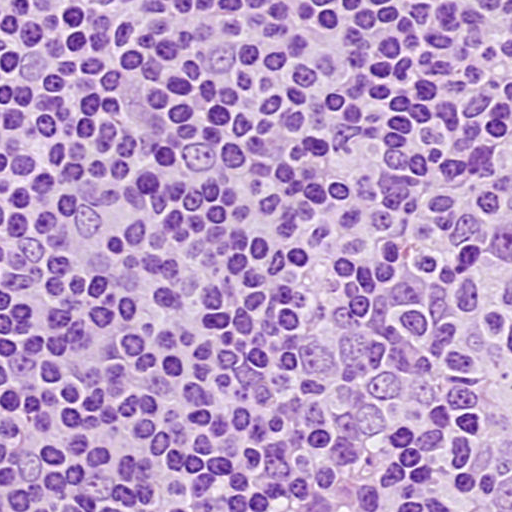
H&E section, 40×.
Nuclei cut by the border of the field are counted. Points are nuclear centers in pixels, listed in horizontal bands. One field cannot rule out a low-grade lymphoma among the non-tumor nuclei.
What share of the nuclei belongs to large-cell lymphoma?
None of the 397 nuclei belongs to large-cell lymphoma.
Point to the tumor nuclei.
None.
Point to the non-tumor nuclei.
(1, 44); (8, 60); (9, 23); (19, 6); (30, 33); (41, 4); (50, 21); (53, 47); (72, 16); (76, 40)
(97, 19); (98, 40); (100, 1); (123, 32); (130, 59); (146, 40); (152, 5); (157, 26); (172, 45); (183, 5)
(200, 56); (202, 31); (204, 4); (221, 58); (230, 4); (231, 26); (247, 53); (255, 19); (274, 60); (275, 29)
(278, 10); (296, 45); (305, 10); (327, 18); (350, 3); (355, 39); (357, 57); (364, 18); (387, 13); (389, 47)
(404, 24); (410, 41); (420, 12); (425, 58); (437, 38); (447, 16); (468, 42); (472, 16); (489, 4); (489, 53)
(507, 6); (507, 47); (4, 94); (12, 118); (22, 95); (32, 65); (45, 125); (51, 105); (53, 82); (66, 67)
(68, 126); (84, 83); (84, 127); (89, 104); (91, 65); (110, 79); (110, 105); (150, 68); (156, 123); (157, 98)
(178, 85); (179, 112); (191, 69); (207, 90); (218, 115); (227, 95); (241, 125); (243, 79); (263, 125); (264, 83)
(270, 104); (294, 121); (295, 94); (303, 75); (315, 104); (316, 121); (325, 64); (334, 101); (352, 113); (359, 85)
(371, 117); (378, 91); (380, 68); (399, 102); (399, 123); (401, 67); (419, 112); (425, 89); (440, 68); (447, 114)
(454, 85); (472, 73); (476, 104); (493, 82); (496, 127); (500, 110); (508, 90); (2, 161); (3, 185); (11, 147)
(21, 165); (28, 128); (42, 183); (56, 154); (69, 172); (76, 151); (87, 189); (96, 168); (105, 135); (118, 168)
(126, 146); (149, 143); (164, 155); (172, 140); (173, 190); (186, 130); (198, 156); (210, 189); (211, 134); (222, 178)
(231, 155); (255, 187); (256, 146); (259, 168); (283, 172); (293, 187); (297, 152); (307, 173); (314, 145); (337, 190)
(343, 136); (365, 188); (370, 131); (394, 139); (394, 180); (395, 158); (417, 164); (430, 135); (434, 155); (451, 167)
(461, 144); (470, 129); (481, 160); (500, 182); (16, 224); (19, 198); (31, 248); (44, 222); (58, 239); (66, 204)
(86, 220); (105, 197); (114, 244); (134, 232); (145, 192); (157, 240); (172, 220); (180, 234); (192, 199); (194, 222)
(195, 248); (215, 233); (216, 213); (222, 247); (228, 196); (238, 239); (240, 212); (258, 247); (269, 203); (286, 223)
(304, 210); (314, 193); (318, 234); (349, 218); (353, 246); (381, 220); (389, 250); (394, 197); (398, 228); (410, 205)
(423, 231); (440, 203); (442, 222); (451, 214); (464, 229); (487, 201); (501, 244); (3, 299); (15, 260); (16, 281)
(21, 317); (36, 272); (54, 286); (57, 317); (58, 265); (70, 303); (76, 284); (96, 263); (97, 285); (101, 315)
(108, 299); (126, 279); (126, 308); (129, 262); (150, 262); (167, 297); (168, 267); (189, 284); (208, 258); (210, 297)
(215, 270); (226, 286); (236, 262); (252, 278); (253, 300); (276, 262); (277, 299); (287, 319); (290, 276); (297, 256)
(298, 299); (320, 310); (332, 285); (343, 267); (344, 318); (350, 288); (358, 305); (364, 278); (377, 311); (383, 271)
(402, 295); (424, 262); (436, 290); (437, 308); (446, 274); (466, 296); (467, 257); (508, 293); (2, 375); (5, 323)
(6, 346); (20, 364); (33, 343); (49, 372); (56, 345); (74, 331); (81, 343); (87, 375); (110, 351); (115, 379)
(133, 344); (144, 362); (147, 329); (166, 339); (171, 365); (186, 338); (200, 370); (202, 350); (215, 320); (222, 380)
(226, 337); (227, 358); (240, 345); (242, 321); (246, 374); (257, 357); (258, 339); (269, 327); (280, 382); (286, 361)
(289, 341); (314, 357); (351, 346); (352, 370); (374, 354); (388, 333); (402, 355); (413, 322); (421, 364); (441, 338)
(457, 361); (461, 379); (473, 341); (494, 321); (494, 353); (504, 375); (509, 338); (8, 427); (9, 400); (32, 403)
(42, 421); (48, 397); (69, 393); (70, 417); (76, 444); (90, 421); (94, 400); (107, 414); (112, 431); (128, 405)
(143, 428); (147, 403); (157, 385); (159, 443); (170, 415); (178, 432); (197, 394); (199, 416); (202, 444); (218, 425)
(227, 446); (240, 394); (240, 418); (257, 430); (262, 393); (275, 423); (289, 405); (296, 438); (310, 386); (313, 416)
(317, 438); (341, 392); (342, 420); (354, 398); (369, 420); (384, 385); (391, 410); (400, 437); (412, 414); (425, 388)
(428, 440); (439, 416); (460, 397); (467, 422); (498, 419); (2, 452); (5, 475); (13, 457); (18, 499); (29, 466)
(34, 491); (40, 509); (52, 455); (54, 482); (70, 508); (74, 473); (85, 502); (97, 456); (97, 485); (108, 509)
(123, 494); (125, 467); (142, 469); (143, 492); (174, 459); (176, 487); (177, 509); (193, 463); (200, 505); (201, 483)
(219, 465); (237, 503); (238, 482); (252, 455); (257, 502); (274, 489); (275, 459); (298, 488); (301, 462); (315, 504)
(324, 477); (342, 452); (342, 493); (367, 497); (368, 460); (392, 474); (407, 491); (409, 457); (410, 506); (420, 473)
(434, 505); (460, 451); (464, 482); (481, 461); (486, 482); (502, 469); (504, 493)